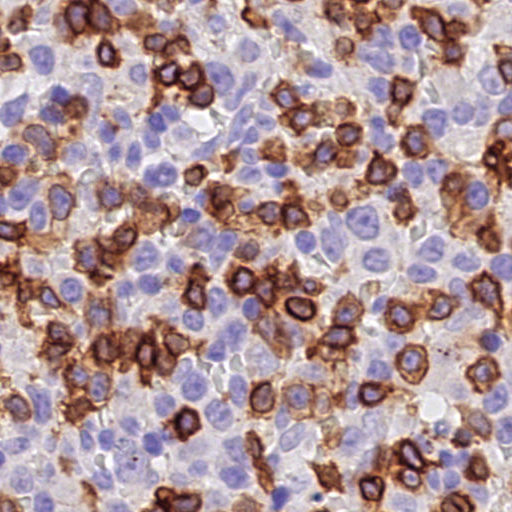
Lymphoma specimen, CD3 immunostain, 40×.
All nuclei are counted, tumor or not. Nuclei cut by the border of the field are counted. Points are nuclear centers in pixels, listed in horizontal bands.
49% of the counted nuclei are positive (98 positive).
Positive:
(4, 43); (9, 61); (17, 25); (77, 17); (99, 17); (106, 54); (156, 42); (335, 12); (343, 46); (361, 18)
(391, 2); (435, 28); (452, 52); (454, 28); (51, 114); (75, 107); (168, 73); (190, 76); (201, 95); (285, 99)
(301, 120); (401, 90); (505, 69); (7, 174); (40, 140); (194, 174); (230, 159); (274, 149); (326, 151); (346, 157)
(347, 134); (380, 171); (414, 141); (453, 182); (493, 152); (504, 129); (12, 230); (59, 202); (111, 195); (124, 237)
(138, 192); (149, 216); (171, 204); (221, 194); (222, 212); (251, 249); (268, 211); (294, 216); (339, 197); (403, 207)
(488, 239); (6, 278); (29, 290); (50, 298); (87, 258); (99, 315); (109, 258); (195, 294); (242, 279); (264, 289)
(286, 278); (300, 307); (309, 286); (347, 310); (400, 315); (440, 307); (486, 292); (56, 330); (57, 349); (78, 375)
(105, 350); (129, 348); (147, 353); (165, 361); (176, 343); (331, 353); (338, 335); (412, 362); (482, 373); (17, 407)
(77, 408); (99, 386); (185, 423); (254, 444); (262, 397); (297, 396); (323, 402); (372, 393); (462, 438); (479, 424)
(7, 506); (177, 501); (328, 476); (371, 488); (409, 479); (410, 456); (456, 502); (479, 468)